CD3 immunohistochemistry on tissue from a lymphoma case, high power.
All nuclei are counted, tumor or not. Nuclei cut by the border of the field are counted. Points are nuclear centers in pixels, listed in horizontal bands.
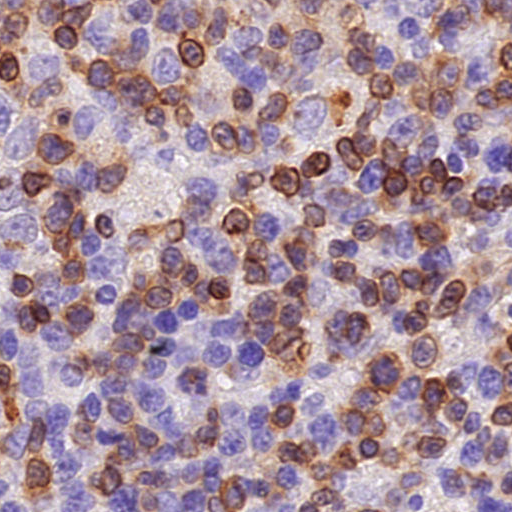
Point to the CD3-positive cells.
(15, 23); (49, 10); (65, 35); (77, 13); (190, 52); (191, 18); (216, 27); (276, 36); (311, 5); (359, 61)
(367, 40); (506, 55); (8, 65); (44, 91); (59, 117); (100, 73); (136, 89); (154, 115); (169, 95); (182, 115)
(241, 97); (274, 107); (369, 112); (381, 85); (440, 102); (487, 98); (504, 89); (34, 182); (53, 148); (111, 177)
(223, 135); (244, 139); (249, 180); (286, 181); (315, 164); (348, 153); (365, 142); (394, 182); (411, 164); (427, 184)
(437, 169); (450, 187); (58, 212); (62, 243); (77, 224); (103, 225); (174, 229); (235, 221); (257, 250); (296, 252)
(313, 214); (341, 198); (364, 230); (429, 231); (460, 205); (485, 197); (506, 195); (20, 285); (26, 318); (39, 310)
(71, 269); (79, 317); (158, 297); (172, 262); (189, 276); (201, 290); (219, 287); (252, 271); (263, 305); (289, 315)
(297, 284); (344, 270); (367, 290); (389, 286); (410, 277); (431, 282); (452, 292); (4, 376); (101, 362); (128, 343)
(192, 380); (265, 330); (355, 326); (383, 371); (414, 321); (424, 350); (507, 377); (37, 436); (145, 436); (208, 434)
(283, 416); (354, 422); (365, 397); (368, 447); (376, 424); (430, 446); (434, 392); (455, 409); (502, 414); (37, 473)
(108, 479); (151, 477); (234, 496); (289, 452); (322, 496)
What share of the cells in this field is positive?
53% (105 positive).